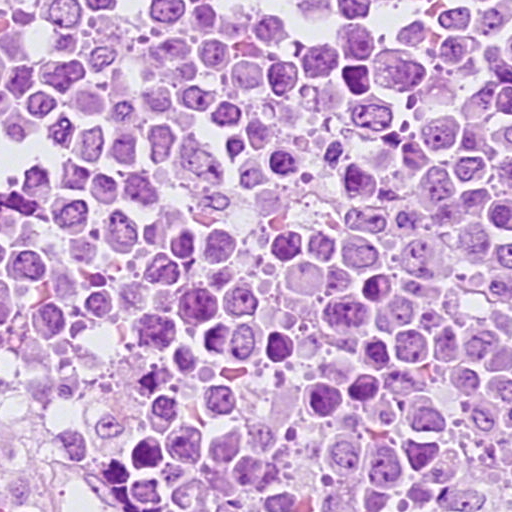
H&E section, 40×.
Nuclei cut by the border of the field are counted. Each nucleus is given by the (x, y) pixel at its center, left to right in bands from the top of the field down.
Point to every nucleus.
(21, 16), (62, 41), (64, 12), (97, 4), (101, 57), (167, 9), (175, 46), (203, 15), (212, 52), (246, 48)
(268, 27), (312, 5), (319, 60), (353, 8), (359, 41), (412, 33), (452, 50), (454, 18), (490, 20), (20, 81)
(40, 103), (64, 75), (123, 108), (158, 98), (187, 70), (197, 97), (225, 113), (246, 74), (282, 77), (355, 78)
(371, 116), (397, 70), (483, 95), (497, 64), (504, 100), (15, 132), (34, 177), (60, 130), (73, 175), (92, 143)
(103, 189), (124, 150), (140, 190), (160, 141), (203, 165), (234, 146), (250, 178), (256, 133), (281, 162), (333, 151)
(358, 181), (391, 138), (413, 155), (438, 136), (438, 184), (467, 166), (469, 138), (508, 134), (19, 203), (71, 213)
(121, 229), (149, 232), (182, 244), (203, 219), (218, 246), (219, 199), (286, 245), (321, 245), (359, 255), (363, 221)
(389, 195), (407, 219), (446, 214), (473, 196), (474, 238), (500, 215), (504, 255), (3, 312), (29, 265), (96, 303)
(97, 279), (161, 270), (198, 303), (241, 302), (336, 281), (349, 312), (376, 286), (401, 309), (412, 285), (414, 259)
(429, 319), (497, 287), (48, 320), (76, 327), (148, 381), (155, 330), (183, 357), (216, 337), (232, 372), (242, 341)
(278, 345), (376, 351), (410, 346), (446, 344), (464, 380), (482, 343), (63, 390), (73, 443), (108, 426), (163, 407)
(184, 443), (219, 398), (225, 447), (260, 434), (324, 398), (363, 388), (427, 420), (482, 418), (504, 389), (99, 488)
(115, 472), (123, 497), (144, 490), (145, 454), (171, 471), (182, 495), (247, 469), (268, 476), (279, 501), (304, 505)
(343, 453), (374, 502), (384, 465), (418, 494), (420, 452), (460, 500)
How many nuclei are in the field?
The field holds 136 nuclei.